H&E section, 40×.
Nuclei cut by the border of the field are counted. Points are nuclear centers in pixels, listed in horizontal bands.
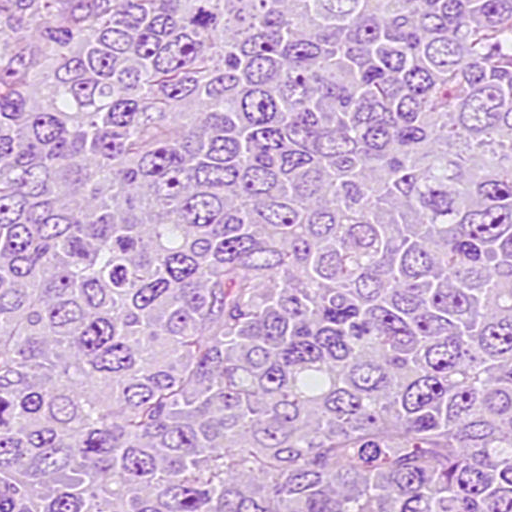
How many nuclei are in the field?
The field holds 179 nuclei.
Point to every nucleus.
(14, 22) (24, 2) (57, 34) (80, 11) (100, 6) (101, 60) (116, 39) (129, 15) (146, 45) (161, 24)
(175, 52) (203, 17) (232, 60) (256, 45) (274, 17) (301, 50) (339, 5) (359, 54) (366, 30) (391, 58)
(398, 21) (412, 40) (432, 22) (443, 51) (451, 7) (462, 30) (497, 10) (12, 104) (16, 66) (46, 127)
(71, 70) (84, 90) (120, 111) (128, 76) (179, 86) (219, 122) (221, 83) (258, 105) (260, 69) (307, 116)
(370, 111) (372, 73) (390, 86) (407, 107) (417, 80) (473, 72) (479, 106) (499, 72) (509, 117) (4, 144)
(24, 157) (33, 179) (67, 145) (110, 143) (126, 174) (158, 160) (172, 183) (192, 142) (215, 173) (223, 148)
(258, 179) (265, 158) (268, 137) (294, 159) (303, 136) (307, 182) (338, 144) (343, 162) (376, 136) (394, 164)
(405, 183) (410, 134) (494, 190) (10, 207) (18, 237) (38, 210) (41, 249) (53, 226) (75, 246) (91, 228)
(124, 242) (200, 246) (201, 209) (227, 224) (232, 247) (278, 213) (300, 248) (321, 223) (350, 193) (362, 234)
(436, 200) (468, 249) (488, 222) (490, 254) (506, 246) (10, 300) (21, 265) (33, 317) (62, 282) (65, 312)
(93, 292) (118, 275) (150, 293) (180, 265) (196, 303) (216, 299) (236, 311) (263, 257) (289, 304) (330, 265)
(337, 300) (339, 313) (368, 286) (406, 301) (416, 260) (450, 300) (471, 276) (504, 268) (9, 376) (31, 347)
(95, 334) (113, 357) (161, 380) (179, 320) (208, 363) (257, 355) (272, 379) (275, 324) (300, 352) (303, 331)
(332, 341) (359, 328) (366, 375) (390, 325) (398, 361) (432, 323) (443, 354) (496, 336) (2, 410) (31, 401)
(42, 436) (62, 407) (103, 439) (137, 393) (154, 428) (156, 411) (176, 437) (210, 429) (219, 401) (227, 420)
(268, 432) (286, 410) (343, 401) (421, 392) (423, 422) (459, 402) (475, 431) (497, 400) (6, 504) (7, 486)
(10, 449) (50, 460) (64, 503) (137, 461) (149, 509) (182, 497) (228, 501) (249, 506) (287, 454) (302, 481)
(322, 502) (369, 450) (409, 478) (417, 504) (470, 503) (472, 479) (479, 456) (498, 499) (507, 473)